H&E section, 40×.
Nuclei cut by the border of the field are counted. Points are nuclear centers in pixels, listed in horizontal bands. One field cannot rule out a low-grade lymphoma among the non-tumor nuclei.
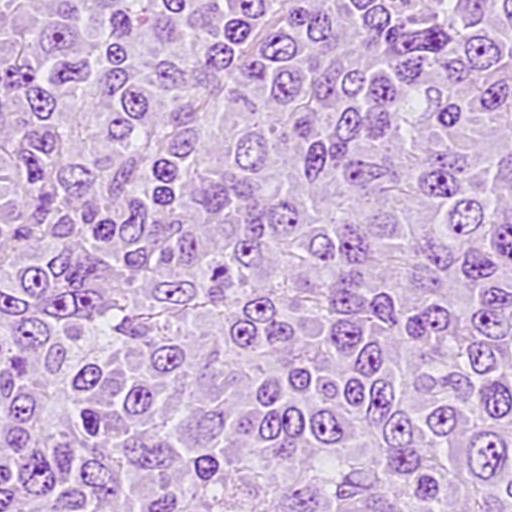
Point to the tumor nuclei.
(56, 36), (115, 53), (120, 23), (219, 55), (236, 31), (278, 46), (297, 16), (319, 25), (376, 17), (416, 38)
(481, 52), (18, 76), (40, 101), (68, 71), (113, 79), (134, 103), (168, 75), (181, 115), (285, 86), (348, 124)
(353, 82), (376, 121), (382, 89), (408, 69), (449, 114), (456, 70), (495, 95), (32, 165), (41, 140), (75, 179)
(121, 177), (165, 170), (182, 142), (242, 189), (250, 150), (314, 159), (361, 171), (438, 183), (448, 159), (22, 232)
(63, 226), (103, 230), (134, 221), (163, 195), (163, 232), (166, 254), (185, 247), (210, 195), (248, 252), (253, 227)
(282, 216), (322, 247), (352, 242), (436, 253), (466, 216), (502, 239), (12, 304), (34, 280), (60, 262), (61, 304)
(79, 273), (87, 299), (174, 291), (259, 309), (349, 302), (352, 279), (381, 308), (425, 276), (433, 318), (477, 265)
(496, 297), (6, 382), (19, 364), (29, 332), (54, 357), (86, 377), (131, 327), (166, 358), (243, 332), (277, 331)
(299, 378), (344, 333), (368, 359), (481, 357), (491, 323), (17, 438), (22, 408), (137, 400), (205, 427), (268, 392)
(270, 425), (292, 421), (326, 426), (353, 392), (379, 400), (397, 430), (442, 420), (460, 385), (497, 400), (36, 474)
(63, 457), (95, 473), (133, 449), (158, 456), (278, 449), (402, 458), (427, 487), (485, 454)
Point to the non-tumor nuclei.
(68, 11), (165, 28), (174, 4), (199, 18), (209, 6), (253, 8), (361, 3), (468, 11), (507, 8), (253, 69)
(302, 119), (322, 87), (104, 162), (120, 128), (336, 147), (44, 201), (89, 211), (136, 257), (218, 272), (71, 332)
(414, 327), (424, 382), (89, 421), (243, 425), (328, 389), (4, 474), (4, 498), (69, 499), (163, 503), (164, 480)
(205, 466), (302, 500), (357, 482), (492, 503), (509, 488)
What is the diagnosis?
Diffuse large B-cell lymphoma (DLBCL).
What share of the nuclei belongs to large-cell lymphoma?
108 of 143 nuclei (76%) belong to lymphoma cells.
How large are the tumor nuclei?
The typical tumor nucleus covers about 1.8 times the area of a non-tumor nucleus.